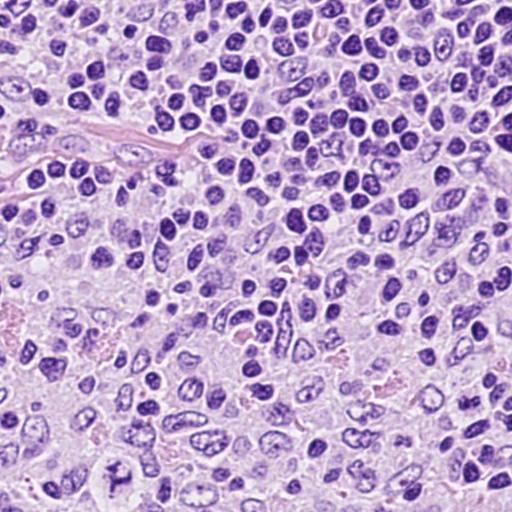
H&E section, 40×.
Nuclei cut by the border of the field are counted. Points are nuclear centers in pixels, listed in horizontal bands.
The field holds 292 nuclei.
Nuclei:
(3, 20); (6, 46); (17, 6); (28, 22); (49, 2); (57, 47); (69, 7); (89, 14); (124, 56); (129, 30)
(140, 12); (154, 61); (157, 44); (168, 22); (193, 8); (200, 35); (213, 24); (215, 3); (230, 62); (235, 8)
(235, 40); (247, 25); (264, 16); (279, 24); (283, 45); (301, 17); (301, 38); (331, 8); (334, 38); (343, 24)
(351, 45); (373, 47); (374, 15); (388, 35); (392, 3); (404, 53); (418, 3); (422, 55); (424, 17); (443, 45)
(453, 13); (461, 29); (463, 1); (482, 31); (486, 54); (503, 15); (507, 37); (1, 110); (15, 88); (27, 124)
(39, 96); (75, 79); (79, 100); (95, 69); (97, 89); (112, 102); (139, 79); (163, 118); (173, 81); (176, 100)
(190, 120); (200, 93); (207, 71); (218, 113); (222, 88); (238, 101); (251, 69); (275, 124); (288, 94); (292, 68)
(299, 115); (305, 85); (319, 122); (322, 79); (338, 118); (347, 83); (357, 126); (358, 102); (368, 71); (380, 90)
(380, 127); (399, 123); (407, 82); (420, 102); (437, 118); (457, 113); (459, 81); (472, 91); (477, 73); (479, 121)
(491, 80); (502, 95); (503, 65); (507, 121); (25, 142); (35, 178); (48, 129); (56, 168); (73, 143); (78, 168)
(87, 186); (101, 174); (131, 182); (133, 154); (151, 128); (158, 189); (167, 172); (208, 149); (225, 165); (231, 135)
(246, 169); (249, 128); (261, 146); (273, 178); (289, 191); (292, 163); (298, 178); (299, 139); (311, 155); (328, 178)
(331, 147); (350, 179); (364, 146); (370, 184); (384, 168); (391, 148); (408, 140); (429, 149); (441, 174); (456, 145)
(467, 166); (479, 150); (504, 141); (9, 211); (26, 246); (28, 216); (47, 206); (55, 239); (77, 224); (118, 227)
(121, 195); (134, 238); (160, 255); (167, 228); (180, 215); (199, 219); (214, 194); (216, 243); (232, 215); (257, 195)
(258, 239); (280, 253); (295, 220); (300, 254); (313, 241); (317, 212); (336, 201); (359, 200); (363, 224); (384, 206)
(389, 231); (407, 198); (415, 228); (447, 231); (448, 199); (478, 202); (478, 253); (479, 234); (500, 204); (500, 227)
(13, 315); (14, 280); (42, 294); (63, 315); (101, 257); (104, 316); (135, 259); (152, 296); (172, 307); (182, 286)
(195, 256); (199, 319); (208, 288); (223, 316); (240, 316); (248, 287); (267, 307); (277, 285); (307, 309); (312, 281)
(331, 311); (335, 283); (357, 259); (384, 261); (391, 289); (402, 309); (411, 273); (423, 298); (446, 270); (456, 308)
(473, 311); (485, 288); (503, 277); (2, 360); (9, 338); (27, 352); (52, 367); (60, 345); (72, 329); (89, 338)
(121, 358); (139, 320); (140, 360); (152, 380); (169, 340); (187, 360); (242, 335); (250, 350); (250, 367); (263, 330)
(283, 330); (302, 350); (332, 338); (378, 362); (389, 326); (427, 355); (429, 326); (460, 320); (462, 347); (478, 330)
(488, 379); (498, 364); (505, 327); (2, 393); (9, 419); (34, 435); (35, 405); (84, 418); (87, 384); (123, 397)
(139, 433); (148, 407); (183, 420); (190, 388); (204, 438); (215, 396); (216, 445); (241, 445); (261, 390); (275, 413)
(275, 443); (310, 390); (316, 447); (344, 387); (351, 437); (359, 409); (367, 437); (376, 411); (403, 440); (431, 397)
(444, 421); (446, 443); (463, 402); (475, 400); (476, 427); (497, 391); (504, 418); (507, 404); (9, 453); (12, 509)
(52, 488); (74, 479); (118, 474); (148, 507); (149, 463); (164, 489); (198, 494); (220, 473); (236, 482); (252, 505)
(260, 469); (293, 486); (331, 474); (355, 468); (366, 481); (403, 478); (413, 491); (455, 463); (470, 471); (485, 453)
(499, 480); (504, 451)